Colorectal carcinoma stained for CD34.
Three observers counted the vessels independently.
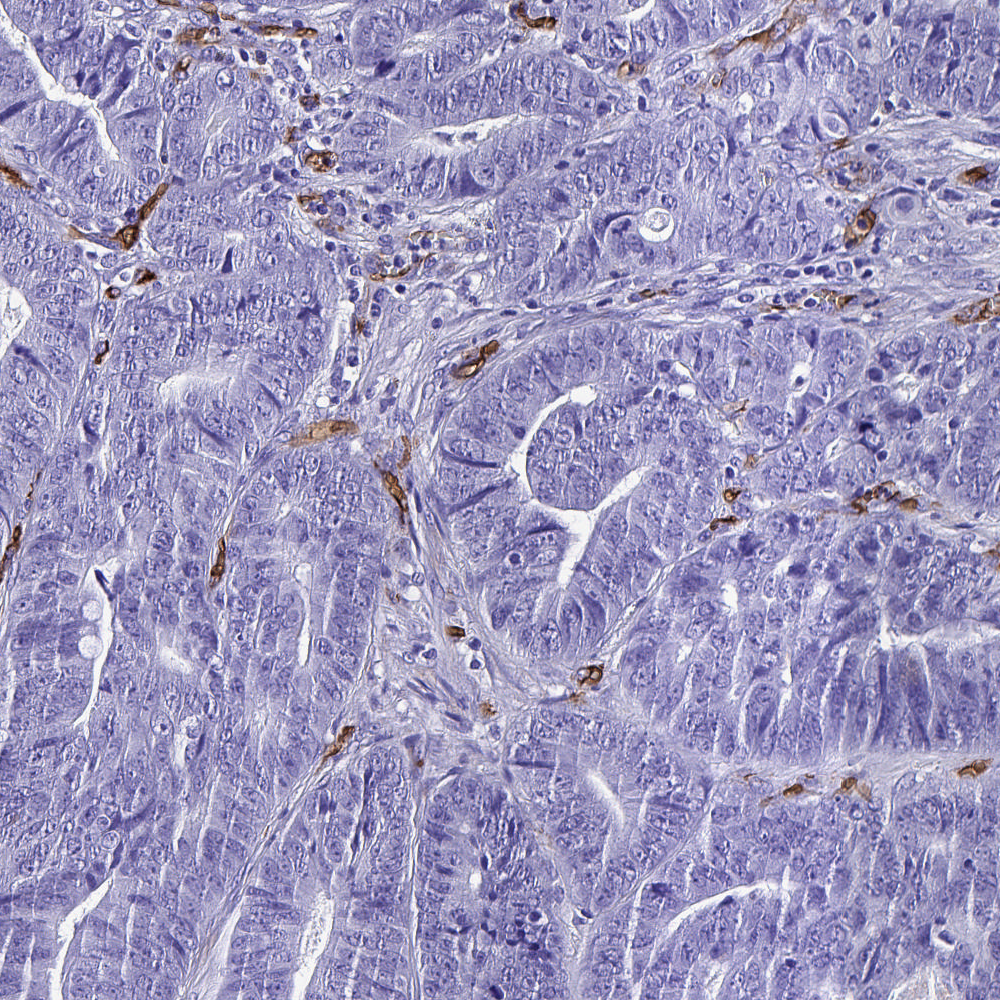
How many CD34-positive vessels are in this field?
About 40 (median of the three counts; range 13 to 41).
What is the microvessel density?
About 160 per mm².